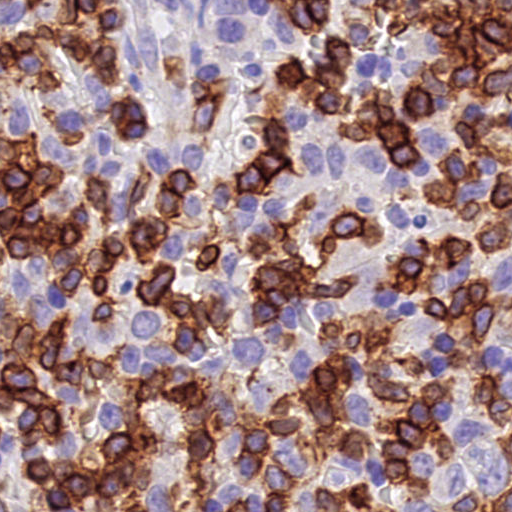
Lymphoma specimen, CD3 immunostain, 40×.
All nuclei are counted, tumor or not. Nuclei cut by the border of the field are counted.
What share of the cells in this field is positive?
About 57%, of roughly 220 counted.